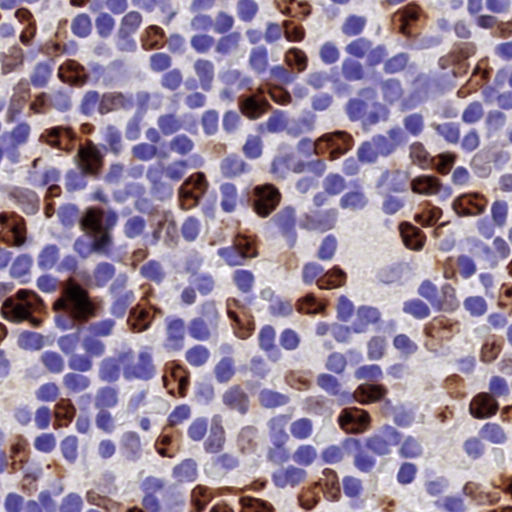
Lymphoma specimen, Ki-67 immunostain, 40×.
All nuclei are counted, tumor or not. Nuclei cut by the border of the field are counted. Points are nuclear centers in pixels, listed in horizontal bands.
28% of the counted nuclei are positive (91 of 329).
Positive:
(11, 59) (26, 25) (55, 39) (78, 2) (131, 20) (152, 38) (292, 30) (293, 7) (294, 59) (409, 20)
(457, 52) (462, 30) (485, 20) (502, 29) (18, 100) (39, 104) (71, 73) (86, 127) (110, 101) (254, 102)
(277, 93) (460, 69) (477, 77) (59, 137) (89, 158) (192, 190) (333, 144) (419, 154) (426, 185) (443, 162)
(485, 158) (11, 228) (24, 199) (50, 198) (94, 226) (156, 220) (171, 229) (247, 243) (265, 198) (319, 219)
(411, 235) (426, 213) (469, 203) (5, 288) (24, 307) (74, 301) (136, 256) (142, 314) (188, 294) (239, 317)
(287, 259) (311, 304) (331, 278) (448, 268) (448, 297) (504, 297) (509, 266) (2, 331) (175, 378) (299, 379)
(376, 347) (439, 331) (491, 347) (505, 365) (62, 414) (130, 445) (168, 441) (215, 435) (236, 399) (246, 439)
(317, 404) (353, 419) (368, 392) (444, 413) (454, 385) (482, 406) (506, 414) (16, 451) (27, 485) (57, 467)
(101, 500) (134, 509) (220, 492) (221, 506) (254, 504) (309, 495) (330, 485) (386, 503) (480, 493) (502, 508)
(503, 483)
Negative:
(6, 30) (9, 3) (31, 1) (31, 51) (71, 47) (81, 25) (96, 6) (102, 49) (104, 25) (116, 5)
(124, 41) (144, 5) (159, 60) (176, 44) (200, 22) (201, 4) (201, 42) (223, 22) (228, 41) (247, 9)
(253, 36) (258, 59) (271, 33) (329, 52) (331, 10) (340, 0) (352, 25) (359, 46) (375, 55) (392, 1)
(397, 63) (422, 42) (443, 23) (456, 3) (473, 6) (497, 5) (504, 50) (40, 74) (61, 100) (88, 103)
(94, 71) (116, 74) (137, 115) (168, 123) (171, 79) (189, 122) (191, 83) (195, 100) (204, 72) (209, 120)
(226, 93) (230, 75) (231, 121) (244, 82) (278, 120) (281, 74) (299, 90) (307, 119) (315, 78) (321, 100)
(332, 73) (341, 88) (351, 69) (356, 109) (367, 92) (370, 121) (382, 110) (391, 89) (414, 123) (426, 87)
(473, 111) (489, 93) (493, 122) (501, 77) (504, 100) (509, 81) (7, 146) (20, 133) (41, 175) (74, 180)
(112, 138) (112, 174) (133, 188) (136, 171) (143, 150) (152, 134) (155, 171) (162, 150) (162, 190) (176, 168)
(181, 144) (195, 160) (232, 165) (253, 146) (277, 168) (292, 163) (294, 129) (304, 148) (304, 183) (316, 167)
(332, 183) (350, 165) (366, 152) (382, 144) (392, 180) (397, 135) (449, 131) (459, 175) (470, 140) (501, 161)
(505, 182) (68, 213) (83, 245) (100, 196) (111, 217) (117, 251) (119, 195) (133, 226) (142, 205) (190, 228)
(208, 204) (227, 195) (286, 224) (318, 199) (327, 247) (352, 200) (392, 203) (445, 192) (447, 242) (476, 248)
(485, 226) (499, 210) (501, 246) (4, 256) (20, 265) (47, 256) (47, 282) (67, 264) (102, 272) (118, 283)
(122, 304) (153, 270) (192, 260) (202, 282) (210, 316) (230, 257) (243, 279) (279, 305) (310, 271) (344, 307)
(368, 313) (391, 274) (415, 308) (429, 294) (465, 265) (475, 304) (485, 279) (497, 319) (3, 364) (30, 340)
(53, 360) (61, 322) (68, 341) (75, 382) (79, 361) (92, 344) (102, 326) (108, 368) (125, 354) (144, 364)
(174, 333) (196, 355) (198, 329) (224, 369) (258, 366) (265, 334) (273, 350) (289, 338) (321, 328) (328, 383)
(335, 361) (339, 332) (354, 356) (357, 324) (367, 371) (385, 325) (395, 370) (403, 343) (466, 363) (509, 334)
(22, 414) (41, 417) (45, 442) (47, 392) (82, 423) (84, 401) (105, 420) (106, 396) (136, 400) (144, 424)
(178, 413) (198, 428) (203, 392) (272, 398) (278, 429) (300, 427) (343, 397) (351, 445) (377, 445) (389, 433)
(404, 415) (409, 447) (473, 447) (492, 433) (498, 386) (1, 460) (13, 502) (31, 506) (32, 467) (47, 500)
(55, 486) (69, 448) (70, 503) (105, 448) (149, 483) (151, 503) (172, 497) (186, 470) (227, 460) (278, 455)
(288, 476) (303, 455) (332, 454) (351, 485) (363, 461) (406, 472) (436, 485) (453, 503)